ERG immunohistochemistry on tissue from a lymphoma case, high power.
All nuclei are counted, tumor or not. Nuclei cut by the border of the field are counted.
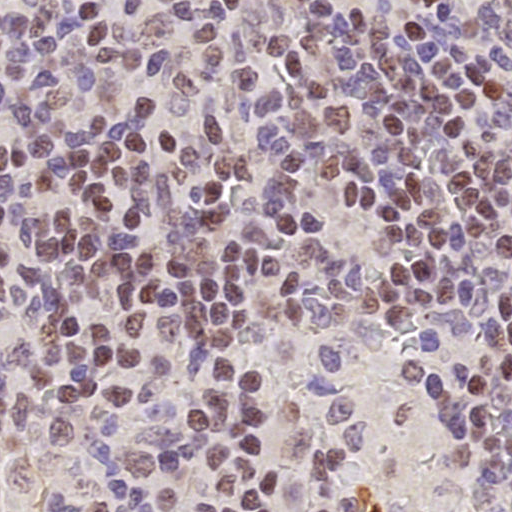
About 75% of the roughly 300 nuclei counted are positive.